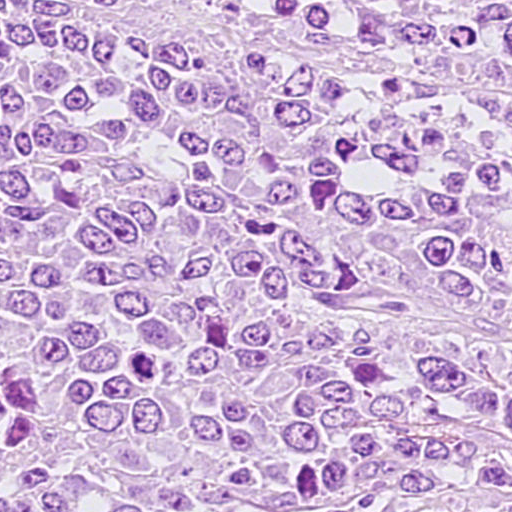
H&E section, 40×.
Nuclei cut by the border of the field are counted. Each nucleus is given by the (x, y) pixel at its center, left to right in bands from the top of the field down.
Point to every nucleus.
(1, 4), (2, 49), (19, 2), (20, 34), (44, 30), (49, 6), (73, 38), (102, 49), (105, 1), (137, 45)
(171, 54), (197, 62), (254, 60), (285, 5), (317, 16), (317, 37), (370, 28), (417, 32), (461, 35), (492, 12)
(508, 37), (9, 98), (48, 76), (75, 98), (105, 86), (111, 127), (143, 104), (159, 78), (185, 92), (212, 94)
(235, 103), (290, 112), (298, 81), (330, 89), (390, 84), (424, 89), (491, 104), (4, 135), (13, 183), (23, 143)
(42, 135), (69, 142), (69, 165), (125, 171), (192, 142), (200, 170), (227, 150), (268, 161), (280, 191), (321, 166)
(321, 191), (344, 147), (394, 157), (408, 142), (430, 136), (453, 181), (488, 173), (23, 211), (48, 230), (65, 196)
(94, 238), (116, 223), (141, 214), (172, 198), (188, 220), (202, 199), (259, 226), (299, 249), (352, 207), (393, 209)
(439, 250), (442, 203), (472, 253), (4, 269), (22, 302), (44, 275), (54, 309), (103, 275), (131, 302), (132, 270)
(155, 264), (184, 311), (196, 267), (202, 301), (247, 263), (273, 282), (312, 276), (325, 297), (343, 275), (394, 305)
(454, 282), (495, 261), (53, 349), (81, 334), (98, 359), (142, 364), (154, 332), (202, 359), (216, 333), (249, 357)
(255, 333), (291, 346), (310, 373), (319, 340), (360, 336), (362, 350), (364, 371), (440, 373), (485, 324), (17, 430)
(19, 393), (79, 390), (103, 416), (117, 387), (145, 415), (205, 427), (233, 410), (240, 439), (300, 435), (303, 405)
(337, 391), (338, 415), (362, 443), (386, 406), (406, 446), (482, 400), (508, 414), (33, 476), (52, 502), (127, 508)
(174, 499), (239, 475), (284, 499), (306, 480), (332, 474), (365, 500), (369, 468), (415, 482), (436, 449), (464, 448)
(494, 474)
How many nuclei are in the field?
The field holds 141 nuclei.